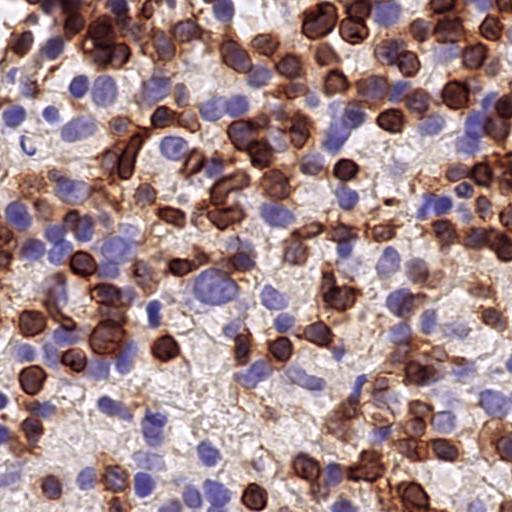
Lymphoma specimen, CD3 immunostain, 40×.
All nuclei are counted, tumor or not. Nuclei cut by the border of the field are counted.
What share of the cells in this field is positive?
About 61%, of roughly 160 counted.